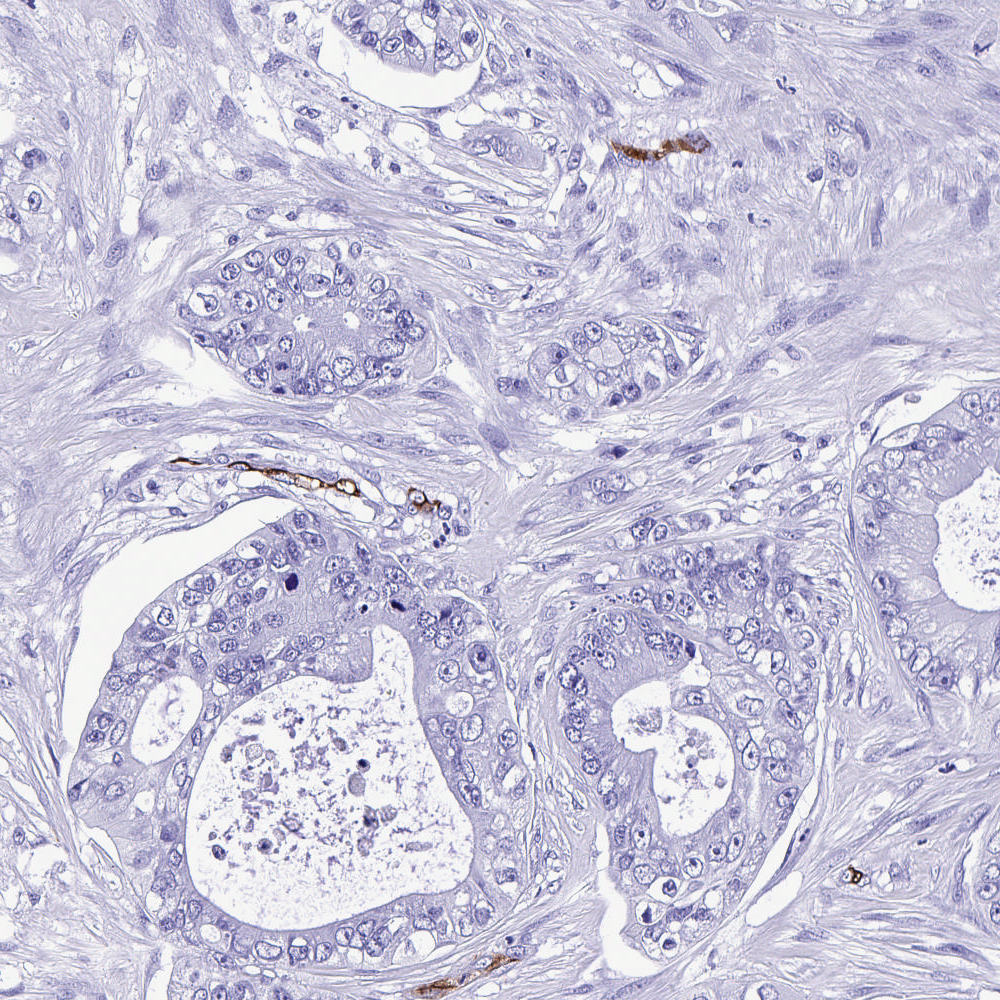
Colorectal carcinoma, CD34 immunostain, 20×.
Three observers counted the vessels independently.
Vessel count, median: 5
Range across observers: 4 to 9
Microvessel density: about 20 per mm²